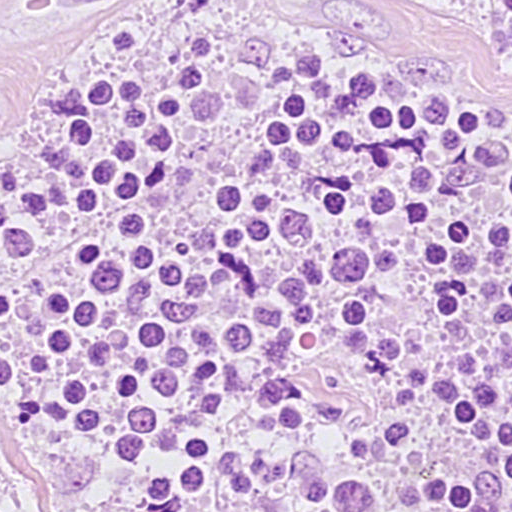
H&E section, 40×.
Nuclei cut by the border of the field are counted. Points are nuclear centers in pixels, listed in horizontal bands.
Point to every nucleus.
(36, 3); (122, 40); (200, 46); (255, 52); (344, 42); (356, 18); (68, 104); (100, 92); (129, 90); (133, 117)
(167, 107); (189, 77); (206, 105); (280, 74); (293, 105); (308, 66); (321, 89); (345, 103); (361, 86); (381, 117)
(392, 86); (406, 116); (424, 70); (435, 110); (467, 121); (494, 118); (8, 180); (73, 169); (79, 132); (103, 171)
(123, 150); (127, 185); (154, 174); (159, 138); (263, 160); (278, 132); (290, 156); (308, 130); (342, 140); (379, 156)
(419, 177); (450, 138); (463, 175); (486, 156); (17, 242); (33, 202); (57, 195); (86, 199); (88, 252); (131, 224)
(182, 247); (228, 197); (232, 237); (257, 229); (261, 201); (295, 224); (334, 202); (382, 200); (416, 211); (435, 253)
(458, 231); (499, 235); (2, 303); (57, 302); (85, 312); (106, 276); (137, 294); (142, 257); (169, 274); (177, 310)
(196, 285); (219, 275); (267, 316); (292, 289); (303, 313); (311, 271); (349, 263); (353, 312); (385, 259); (447, 304)
(462, 262); (502, 313); (4, 371); (38, 362); (59, 340); (97, 352); (141, 364); (151, 334); (164, 381); (176, 357)
(200, 337); (205, 369); (238, 336); (307, 339); (356, 341); (388, 347); (416, 377); (28, 410); (74, 391); (86, 419)
(127, 385); (129, 446); (141, 418); (196, 447); (209, 403); (271, 391); (289, 417); (358, 447); (394, 432); (404, 395)
(445, 391); (464, 411); (480, 430); (484, 393); (504, 433); (159, 488); (165, 505); (191, 477); (225, 462); (239, 482)
(317, 489); (351, 496); (409, 495); (436, 489); (459, 495); (487, 485); (508, 466)
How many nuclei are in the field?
The field holds 127 nuclei.